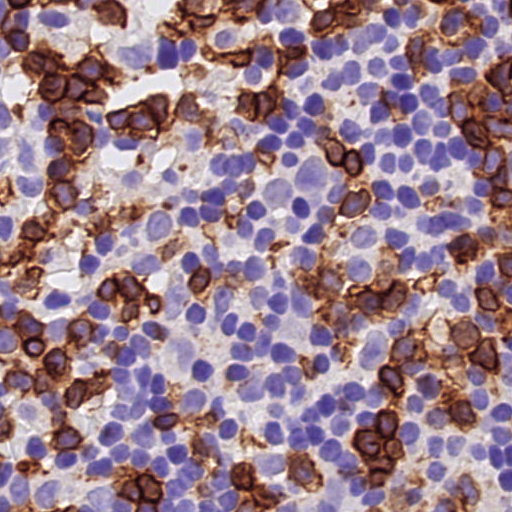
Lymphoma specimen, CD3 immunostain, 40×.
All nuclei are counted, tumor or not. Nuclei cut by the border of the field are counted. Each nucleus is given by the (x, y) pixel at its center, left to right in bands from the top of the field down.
24% of the counted nuclei are positive (73 positive).
Positive:
(17, 38) (19, 2) (35, 61) (111, 12) (322, 19) (415, 47) (451, 22) (53, 86) (76, 87) (90, 68)
(95, 96) (117, 118) (140, 120) (158, 106) (188, 108) (248, 105) (265, 103) (458, 111) (492, 102) (497, 126)
(501, 76) (58, 166) (79, 135) (334, 152) (352, 163) (474, 134) (508, 165) (32, 230) (63, 193) (354, 202)
(461, 245) (486, 235) (503, 196) (506, 235) (107, 288) (129, 311) (130, 287) (154, 303) (199, 279) (330, 280)
(368, 301) (394, 295) (485, 298) (505, 264) (18, 378) (29, 325) (34, 346) (40, 383) (57, 359) (80, 331)
(390, 376) (402, 348) (412, 367) (464, 334) (483, 354) (50, 400) (67, 438) (75, 394) (166, 420) (366, 441)
(386, 423) (460, 411) (130, 490) (145, 506) (148, 486) (241, 476) (247, 506) (302, 473) (377, 476) (393, 449)
(413, 495) (445, 505) (468, 487)